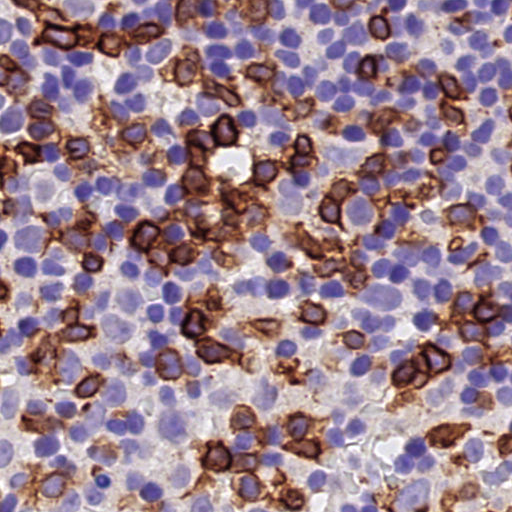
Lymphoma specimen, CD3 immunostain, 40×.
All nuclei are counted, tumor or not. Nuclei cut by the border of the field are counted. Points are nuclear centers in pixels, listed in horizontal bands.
Positive:
(59, 36); (109, 44); (145, 31); (184, 11); (255, 9); (343, 2); (379, 27); (2, 73); (17, 81); (39, 108)
(185, 71); (226, 96); (258, 71); (278, 83); (303, 107); (368, 67); (381, 120); (441, 87); (449, 113); (28, 152)
(40, 129); (78, 147); (135, 133); (195, 181); (197, 155); (201, 138); (223, 130); (265, 169); (300, 161); (302, 144)
(339, 189); (374, 162); (436, 155); (76, 240); (83, 218); (144, 235); (182, 252); (192, 208); (234, 201); (253, 215)
(307, 241); (328, 211); (454, 243); (461, 214); (2, 289); (69, 314); (92, 262); (159, 256); (218, 256); (313, 312)
(328, 267); (357, 278); (464, 300); (487, 310); (74, 332); (168, 363); (193, 323); (211, 348); (265, 324); (353, 339)
(405, 372); (435, 356); (471, 331); (88, 384); (241, 416); (298, 426); (302, 447); (446, 434); (484, 399); (504, 443)
(52, 486); (217, 458); (242, 461); (247, 487); (292, 498)
25% of the counted nuclei are positive (75 positive).